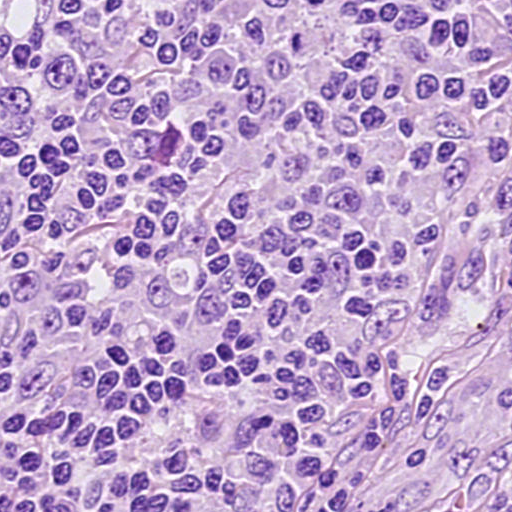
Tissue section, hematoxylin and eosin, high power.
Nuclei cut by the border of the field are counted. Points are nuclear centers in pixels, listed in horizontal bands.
The field holds 257 nuclei.
Nuclei:
(4, 44), (21, 53), (35, 61), (36, 35), (43, 10), (63, 25), (69, 5), (85, 44), (91, 16), (112, 4)
(115, 29), (148, 37), (163, 17), (166, 53), (186, 16), (188, 40), (197, 54), (207, 4), (211, 36), (255, 30)
(275, 2), (295, 41), (315, 1), (349, 8), (356, 61), (365, 16), (369, 39), (388, 11), (410, 18), (415, 48)
(439, 31), (440, 3), (460, 32), (479, 53), (508, 22), (14, 99), (21, 125), (61, 71), (62, 122), (80, 89)
(94, 107), (97, 74), (118, 85), (121, 107), (139, 114), (159, 104), (187, 89), (218, 69), (240, 78), (247, 127)
(255, 97), (276, 106), (277, 66), (291, 119), (313, 111), (333, 84), (344, 124), (349, 90), (368, 86), (372, 117)
(391, 90), (405, 125), (426, 85), (449, 126), (453, 87), (479, 96), (498, 84), (7, 146), (26, 165), (42, 184)
(48, 152), (57, 167), (69, 145), (96, 181), (113, 158), (121, 179), (142, 171), (143, 142), (169, 141), (169, 184)
(197, 164), (198, 131), (212, 145), (295, 166), (335, 174), (354, 159), (374, 174), (420, 156), (445, 151), (456, 175)
(497, 148), (4, 211), (9, 239), (33, 221), (35, 203), (54, 228), (72, 219), (85, 197), (114, 202), (122, 245)
(142, 249), (143, 227), (155, 205), (161, 252), (169, 221), (211, 246), (224, 228), (238, 204), (272, 238), (288, 246)
(300, 220), (308, 242), (313, 194), (331, 219), (344, 199), (351, 240), (397, 252), (405, 206), (427, 234), (463, 226)
(470, 209), (484, 234), (505, 194), (507, 225), (3, 298), (19, 258), (24, 286), (51, 261), (51, 318), (66, 290)
(75, 314), (85, 259), (123, 275), (159, 291), (179, 276), (200, 279), (209, 306), (218, 263), (226, 281), (240, 299)
(245, 263), (254, 275), (265, 288), (276, 312), (295, 264), (302, 303), (312, 284), (317, 265), (338, 270), (358, 305)
(364, 258), (365, 280), (385, 280), (397, 309), (401, 281), (428, 307), (447, 270), (471, 268), (4, 358), (4, 381)
(10, 328), (28, 342), (37, 378), (85, 376), (102, 321), (107, 383), (117, 354), (131, 376), (152, 366), (164, 342)
(178, 366), (207, 361), (213, 378), (224, 352), (231, 329), (231, 375), (243, 341), (248, 364), (262, 378), (268, 354)
(284, 374), (296, 358), (317, 342), (328, 376), (347, 365), (372, 362), (376, 320), (392, 358), (436, 379), (488, 325)
(14, 423), (37, 427), (55, 420), (74, 421), (85, 434), (103, 437), (116, 400), (126, 426), (139, 403), (153, 390)
(173, 386), (210, 426), (244, 433), (261, 421), (280, 393), (288, 433), (303, 389), (310, 413), (317, 438), (345, 422)
(360, 389), (371, 439), (386, 416), (397, 385), (400, 422), (423, 406), (438, 418), (442, 441), (476, 386), (505, 398)
(4, 503), (8, 472), (10, 449), (24, 506), (26, 484), (30, 461), (45, 500), (57, 508), (59, 454), (61, 472)
(73, 493), (92, 492), (105, 507), (106, 457), (118, 484), (139, 480), (139, 504), (157, 502), (176, 462), (180, 505)
(186, 483), (213, 478), (228, 492), (257, 463), (284, 497), (306, 500), (307, 466), (327, 477), (337, 499), (344, 453)
(356, 478), (412, 494), (415, 457), (458, 458), (477, 487), (499, 501), (501, 456)